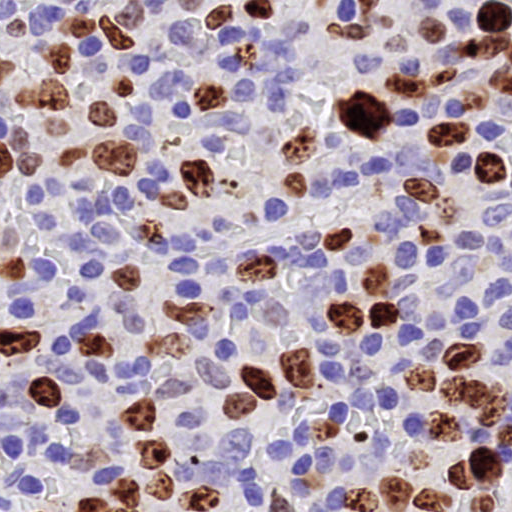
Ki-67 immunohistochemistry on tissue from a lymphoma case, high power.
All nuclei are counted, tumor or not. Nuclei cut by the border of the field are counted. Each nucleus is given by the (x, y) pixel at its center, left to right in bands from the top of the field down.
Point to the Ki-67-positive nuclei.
(16, 28); (60, 57); (82, 26); (114, 34); (130, 14); (180, 32); (188, 4); (218, 16); (245, 54); (258, 7)
(333, 28); (354, 31); (367, 4); (396, 43); (431, 28); (484, 46); (492, 16); (4, 67); (52, 93); (55, 126)
(100, 114); (122, 86); (209, 96); (364, 114); (405, 84); (441, 76); (475, 99); (500, 81); (4, 159); (17, 138)
(29, 161); (70, 155); (115, 157); (196, 176); (294, 183); (299, 145); (421, 188); (447, 133); (461, 163); (489, 168)
(150, 229); (172, 199); (337, 239); (429, 233); (445, 209); (12, 268); (121, 302); (126, 276); (186, 311); (257, 267)
(276, 313); (345, 316); (375, 279); (382, 314); (17, 340); (94, 344); (133, 322); (176, 344); (210, 372); (258, 381)
(298, 367); (420, 378); (461, 355); (43, 391); (139, 415); (171, 388); (238, 404); (323, 429); (441, 426); (452, 389)
(474, 393); (493, 405); (504, 435); (88, 458); (92, 504); (126, 492); (151, 452); (159, 485); (198, 498); (280, 504)
(361, 500); (395, 492); (418, 458); (432, 500); (460, 476); (480, 503); (485, 463)
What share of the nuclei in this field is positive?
39% (87 positive).